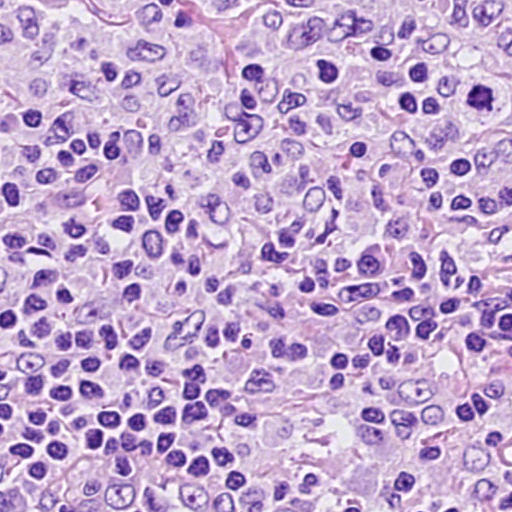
Tissue section, hematoxylin and eosin, high power.
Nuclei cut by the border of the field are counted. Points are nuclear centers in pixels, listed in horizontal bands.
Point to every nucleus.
(4, 33), (27, 21), (44, 48), (54, 2), (146, 51), (148, 13), (165, 1), (182, 19), (221, 3), (272, 18)
(299, 2), (306, 33), (343, 26), (363, 25), (380, 53), (385, 35), (406, 26), (436, 43), (459, 12), (488, 11)
(506, 41), (8, 123), (31, 117), (38, 86), (83, 89), (108, 70), (130, 79), (130, 103), (140, 122), (168, 86)
(174, 123), (185, 104), (244, 122), (247, 98), (252, 72), (268, 90), (290, 101), (296, 124), (325, 123), (327, 71)
(347, 111), (363, 95), (386, 76), (407, 102), (418, 72), (430, 105), (447, 85), (480, 97), (30, 152), (45, 175)
(59, 129), (65, 157), (78, 145), (85, 173), (93, 139), (111, 149), (114, 136), (132, 142), (154, 143), (170, 191)
(215, 151), (222, 131), (240, 179), (259, 160), (276, 159), (292, 148), (295, 181), (334, 186), (358, 148), (383, 169)
(401, 144), (419, 154), (428, 175), (436, 139), (451, 130), (460, 166), (484, 157), (503, 147), (10, 193), (13, 240)
(45, 240), (73, 197), (75, 252), (76, 230), (100, 243), (124, 223), (128, 199), (152, 242), (155, 205), (173, 220)
(191, 228), (216, 208), (263, 202), (271, 253), (287, 240), (297, 223), (313, 199), (377, 196), (397, 227), (435, 198)
(460, 202), (487, 205), (497, 233), (505, 195), (2, 277), (6, 318), (16, 256), (33, 303), (43, 277), (63, 296)
(86, 313), (121, 268), (131, 292), (143, 270), (177, 257), (180, 286), (193, 264), (210, 283), (224, 295), (276, 312)
(306, 284), (321, 272), (324, 309), (341, 264), (348, 293), (367, 263), (368, 289), (368, 314), (402, 293), (417, 265)
(420, 311), (448, 266), (449, 305), (473, 285), (489, 309), (2, 374), (24, 339), (29, 362), (41, 327), (58, 367)
(63, 341), (84, 338), (89, 363), (108, 335), (128, 361), (140, 338), (154, 366), (185, 330), (196, 373), (212, 336)
(231, 330), (246, 342), (259, 381), (296, 351), (336, 380), (338, 360), (360, 360), (376, 344), (386, 382), (392, 353)
(398, 324), (425, 328), (474, 341), (505, 322), (509, 350), (4, 390), (5, 410), (32, 434), (33, 384), (36, 417)
(53, 427), (60, 393), (78, 422), (90, 389), (94, 438), (109, 418), (111, 445), (126, 399), (127, 441), (136, 421)
(145, 447), (156, 395), (164, 441), (165, 414), (194, 411), (215, 396), (244, 419), (369, 433), (372, 414), (402, 417)
(403, 430), (416, 390), (432, 413), (464, 411), (479, 403), (493, 438), (494, 388), (1, 472), (5, 503), (21, 449)
(37, 469), (47, 499), (57, 449), (64, 508), (91, 486), (119, 495), (122, 464), (175, 458), (193, 495), (199, 466)
(221, 455), (223, 503), (234, 479), (252, 494), (255, 507), (280, 490), (303, 488), (309, 478), (351, 509), (394, 500)
(404, 481), (430, 452), (475, 458), (482, 488), (506, 501), (507, 476)
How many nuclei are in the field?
The field holds 226 nuclei.